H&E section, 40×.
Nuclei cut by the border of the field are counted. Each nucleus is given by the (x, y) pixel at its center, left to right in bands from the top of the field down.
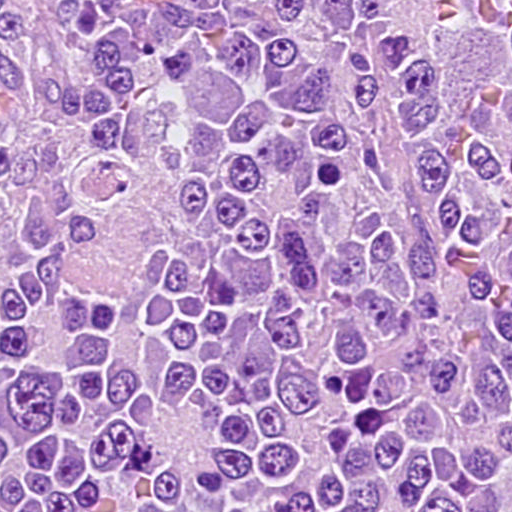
Nuclei:
(10, 25) (66, 9) (87, 18) (107, 55) (147, 49) (174, 12) (176, 63) (205, 19) (214, 35) (235, 54)
(262, 30) (282, 52) (288, 8) (339, 12) (359, 62) (369, 8) (393, 49) (445, 13) (447, 1) (487, 10)
(509, 18) (9, 73) (51, 90) (71, 101) (94, 100) (120, 80) (154, 122) (249, 120) (313, 91) (365, 89)
(419, 76) (424, 109) (491, 94) (3, 160) (24, 167) (103, 181) (105, 133) (202, 139) (243, 173) (263, 152)
(288, 156) (328, 173) (332, 137) (369, 157) (431, 169) (454, 151) (463, 133) (483, 160) (37, 232) (81, 229)
(193, 196) (227, 211) (253, 235) (293, 247) (311, 207) (368, 224) (381, 246) (420, 225) (448, 213) (466, 252)
(470, 230) (12, 303) (30, 287) (49, 268) (75, 317) (101, 316) (156, 266) (158, 310) (176, 275) (189, 306)
(218, 289) (283, 304) (303, 275) (347, 270) (383, 314) (404, 318) (420, 259) (426, 306) (464, 265) (481, 285)
(499, 296) (13, 341) (92, 351) (179, 377) (182, 335) (215, 322) (215, 380) (249, 364) (285, 332) (333, 383)
(352, 350) (412, 358) (442, 375) (470, 336) (506, 325) (30, 402) (69, 409) (90, 385) (121, 386) (121, 438)
(140, 408) (197, 397) (210, 417) (233, 428) (235, 395) (261, 389) (270, 421) (297, 392) (337, 439) (357, 385)
(367, 420) (381, 392) (418, 425) (468, 413) (490, 385) (506, 438) (1, 448) (11, 490) (32, 506) (37, 483)
(42, 453) (58, 502) (67, 470) (86, 493) (102, 449) (106, 505) (138, 457) (142, 486) (164, 485) (208, 480)
(232, 462) (276, 458) (278, 507) (299, 503) (329, 489) (356, 456) (362, 495) (388, 449) (407, 493) (419, 471)
(439, 506) (462, 485) (481, 463)
The field holds 143 nuclei.